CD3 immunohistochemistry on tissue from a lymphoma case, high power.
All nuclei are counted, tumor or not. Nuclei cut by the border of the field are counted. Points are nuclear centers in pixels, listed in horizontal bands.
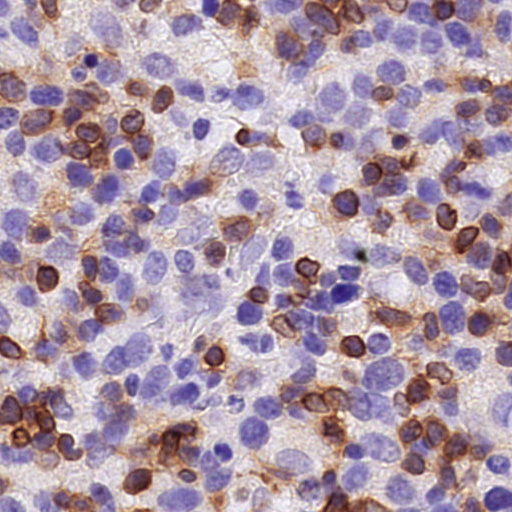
42% of the counted nuclei are positive (97 of 232).
Positive:
(49, 7), (148, 4), (228, 12), (248, 21), (286, 46), (322, 16), (330, 1), (347, 46), (351, 10), (397, 5)
(443, 8), (12, 86), (35, 120), (72, 115), (83, 98), (131, 121), (139, 89), (161, 99), (467, 107), (474, 83)
(496, 114), (502, 93), (79, 149), (87, 131), (99, 156), (141, 146), (199, 186), (253, 137), (313, 135), (341, 141)
(371, 172), (381, 190), (389, 164), (396, 182), (398, 141), (451, 168), (452, 185), (472, 150), (41, 232), (142, 213)
(214, 253), (236, 229), (345, 202), (382, 221), (415, 210), (445, 216), (466, 237), (489, 225), (504, 205), (46, 277)
(89, 267), (89, 292), (258, 293), (306, 266), (392, 316), (474, 287), (480, 256), (498, 282), (502, 262), (10, 348)
(99, 320), (214, 355), (244, 378), (282, 325), (329, 324), (353, 346), (429, 325), (438, 371), (479, 323), (504, 352)
(9, 411), (20, 437), (44, 418), (68, 447), (168, 445), (185, 428), (291, 392), (314, 403), (332, 428), (335, 398)
(401, 404), (409, 430), (417, 389), (435, 433), (447, 392), (456, 445), (62, 499), (81, 505), (137, 481), (187, 475)
(190, 452), (336, 502), (369, 505), (413, 464), (447, 476), (472, 504), (480, 451)
Negative:
(3, 7), (24, 30), (90, 60), (105, 27), (121, 3), (186, 23), (209, 7), (287, 5), (305, 27), (313, 51)
(361, 36), (382, 29), (402, 37), (421, 13), (430, 40), (456, 33), (469, 8), (474, 46), (503, 24), (8, 117)
(46, 94), (77, 74), (108, 71), (111, 125), (159, 65), (189, 87), (246, 97), (295, 72), (301, 119), (328, 101)
(357, 114), (361, 86), (388, 78), (398, 117), (408, 95), (434, 85), (14, 143), (23, 186), (47, 147), (77, 173)
(106, 189), (123, 157), (149, 191), (164, 161), (200, 128), (227, 160), (326, 183), (427, 189), (430, 132), (451, 134)
(475, 189), (496, 143), (9, 252), (15, 221), (79, 213), (112, 225), (115, 248), (135, 242), (168, 213), (175, 196)
(248, 198), (252, 249), (282, 249), (293, 199), (368, 204), (383, 255), (3, 319), (27, 295), (69, 299), (107, 269)
(124, 287), (154, 267), (183, 259), (248, 313), (263, 273), (281, 300), (283, 274), (300, 318), (319, 301), (326, 277)
(343, 291), (349, 271), (414, 270), (444, 283), (451, 317), (508, 299), (45, 349), (57, 332), (84, 363), (112, 360)
(132, 383), (136, 350), (155, 381), (166, 350), (184, 368), (213, 379), (250, 341), (266, 342), (303, 371), (313, 343)
(378, 343), (382, 373), (467, 358), (27, 393), (43, 441), (59, 405), (111, 389), (116, 430), (184, 394), (235, 404)
(253, 432), (267, 406), (367, 403), (379, 446), (502, 409), (9, 504), (13, 454), (41, 500), (99, 455), (99, 493)
(179, 499), (208, 462), (218, 480), (223, 451), (293, 460), (308, 490), (328, 478), (352, 451), (356, 476), (399, 489)
(421, 449), (434, 494), (445, 507), (497, 464), (497, 497)